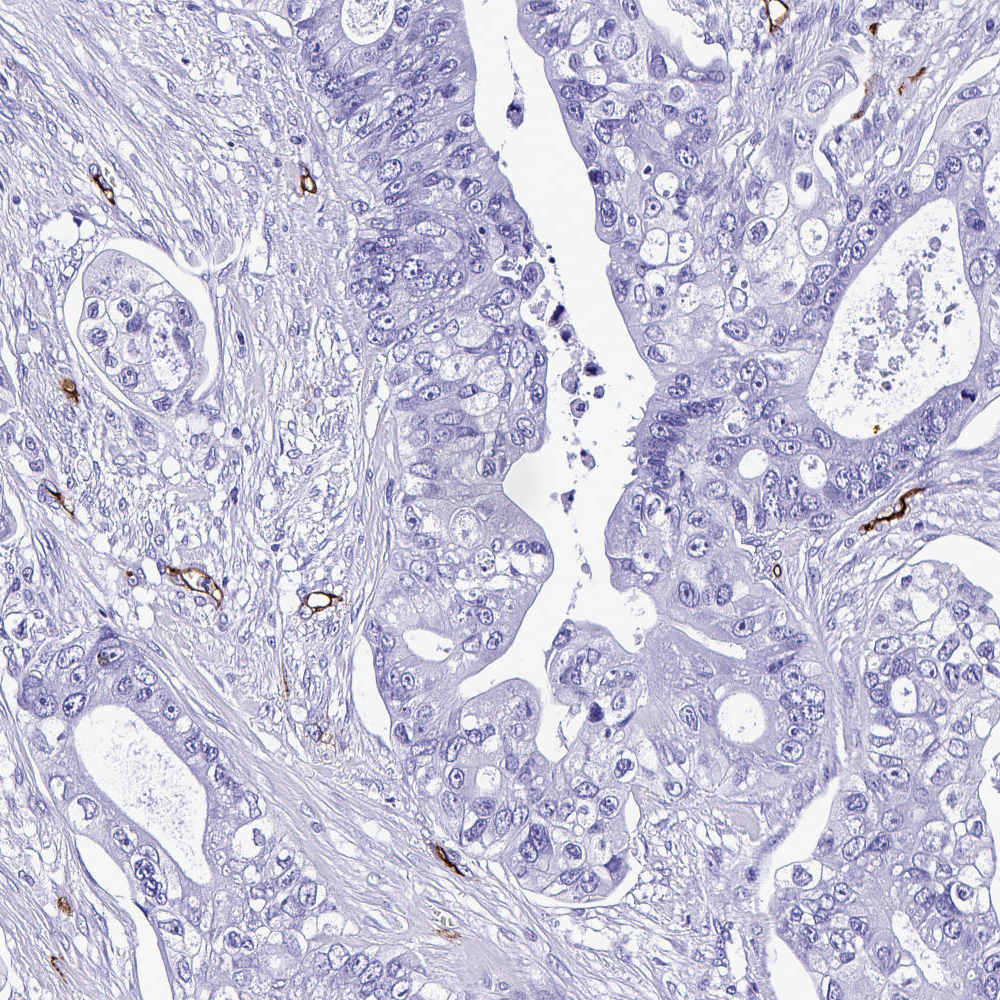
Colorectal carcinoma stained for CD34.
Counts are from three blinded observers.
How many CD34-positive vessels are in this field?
About 12 (median of the three counts; range 8 to 14).
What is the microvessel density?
About 50 per mm².